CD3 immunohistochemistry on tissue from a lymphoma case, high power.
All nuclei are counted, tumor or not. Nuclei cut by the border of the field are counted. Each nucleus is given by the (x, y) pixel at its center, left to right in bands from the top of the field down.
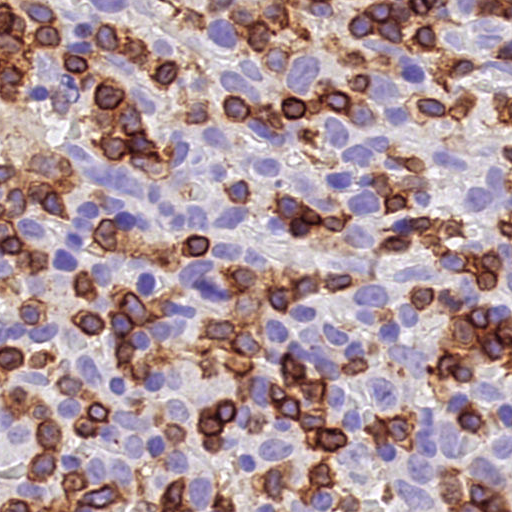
Positive:
(5, 16) (8, 42) (47, 35) (107, 37) (132, 50) (220, 3) (242, 16) (258, 36) (272, 11) (321, 8)
(360, 25) (379, 10) (390, 30) (402, 12) (420, 5) (425, 36) (488, 6) (505, 49) (11, 75) (76, 64)
(108, 95) (130, 120) (166, 72) (195, 116) (236, 108) (293, 108) (338, 100) (358, 83) (431, 107) (461, 105)
(462, 67) (5, 171) (50, 165) (113, 147) (141, 144) (239, 191) (381, 184) (413, 163) (1, 209) (5, 228)
(10, 245) (16, 202) (53, 204) (106, 235) (196, 245) (298, 228) (311, 216) (333, 223) (394, 242) (396, 202)
(401, 227) (422, 223) (506, 228) (28, 313) (38, 261) (85, 285) (133, 306) (243, 278) (246, 304) (278, 299)
(306, 285) (337, 282) (423, 297) (450, 301) (479, 317) (487, 280) (491, 261) (10, 357) (38, 359) (91, 323)
(121, 323) (123, 351) (139, 369) (219, 329) (238, 364) (245, 343) (291, 366) (355, 366) (445, 365) (461, 372)
(463, 330) (492, 347) (505, 330) (41, 410) (49, 434) (68, 384) (85, 426) (97, 412) (174, 431) (209, 426)
(226, 411) (276, 392) (290, 407) (311, 421) (313, 390) (332, 438) (398, 428) (470, 421) (17, 507) (42, 465)
(73, 481) (84, 508) (100, 495) (175, 491) (273, 484) (320, 475) (348, 504) (469, 507) (477, 493) (494, 504)
48% of the counted nuclei are positive (110 positive).